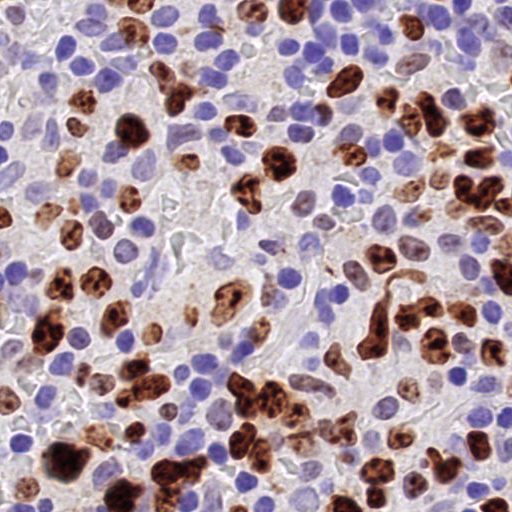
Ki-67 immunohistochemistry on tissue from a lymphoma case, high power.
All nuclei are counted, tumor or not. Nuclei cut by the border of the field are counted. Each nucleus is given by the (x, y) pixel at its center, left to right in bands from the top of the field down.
Positive:
(15, 14), (133, 30), (139, 5), (252, 10), (290, 9), (411, 26), (501, 56), (503, 16), (76, 126), (83, 101)
(162, 75), (179, 98), (187, 67), (239, 124), (277, 113), (322, 114), (344, 80), (387, 98), (409, 118), (411, 64)
(430, 114), (452, 99), (478, 120), (67, 163), (126, 137), (181, 134), (184, 161), (278, 163), (299, 133), (350, 154)
(409, 190), (440, 151), (440, 178), (477, 190), (479, 156), (4, 217), (46, 214), (71, 234), (73, 206), (100, 224)
(128, 198), (247, 192), (269, 246), (302, 202), (323, 221), (384, 218), (413, 248), (449, 242), (454, 208), (485, 223)
(505, 205), (505, 244), (35, 275), (60, 284), (95, 282), (113, 318), (190, 314), (230, 300), (267, 291), (355, 274)
(380, 257), (406, 275), (407, 317), (429, 306), (462, 312), (502, 274), (10, 348), (27, 363), (47, 330), (77, 337)
(82, 374), (101, 383), (133, 368), (151, 333), (259, 330), (336, 360), (433, 345), (434, 381), (461, 342), (492, 352)
(8, 400), (97, 436), (134, 431), (144, 390), (168, 411), (219, 415), (241, 440), (242, 394), (272, 398), (275, 440)
(295, 415), (301, 442), (309, 384), (339, 429), (385, 408), (399, 437), (408, 389), (478, 444), (25, 488), (64, 460)
(121, 496), (166, 497), (176, 469), (238, 508), (259, 455), (344, 504), (349, 457), (374, 496), (377, 471), (413, 484)
(442, 464), (494, 505)
Ki-67-positive nuclei: 112 (49% of all counted)